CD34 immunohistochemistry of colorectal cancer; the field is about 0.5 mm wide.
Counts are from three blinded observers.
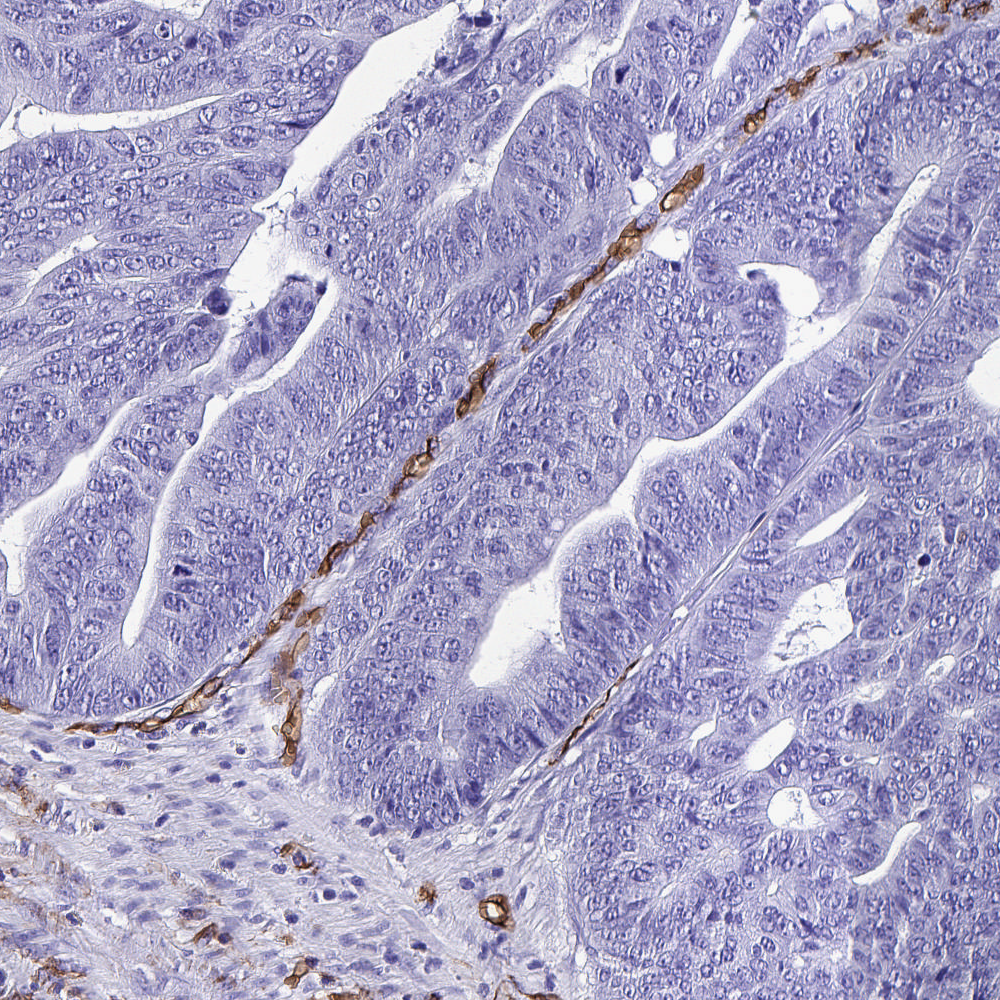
Vessel count, median: 21
Range across observers: 5 to 25
Microvessel density: about 80 per mm²